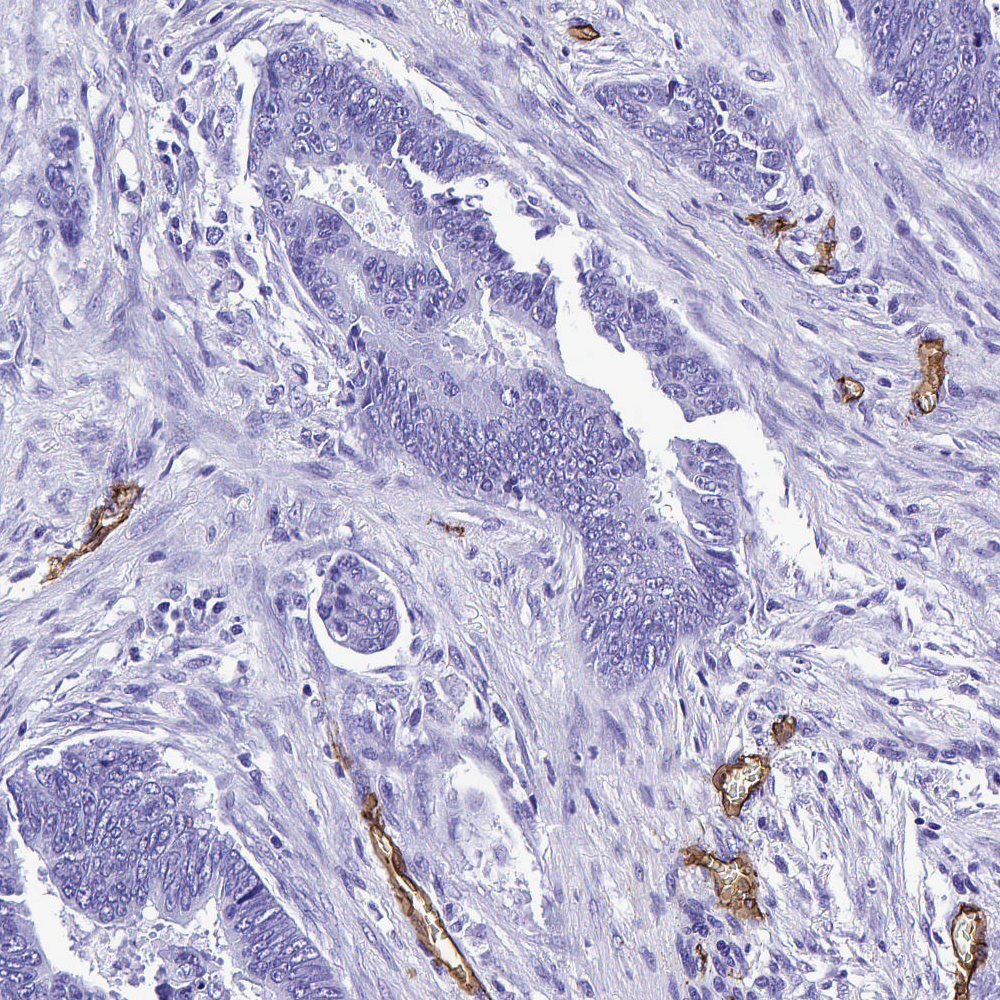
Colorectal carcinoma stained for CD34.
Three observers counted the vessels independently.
The field holds about 11 CD34-positive vessels, or roughly 40 per mm². The observers' counts ran from 9 to 13.